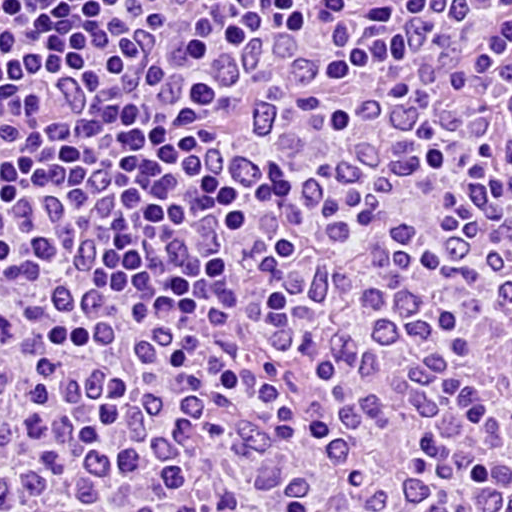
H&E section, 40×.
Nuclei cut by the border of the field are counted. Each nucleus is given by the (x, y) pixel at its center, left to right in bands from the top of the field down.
Nuclei:
(5, 39) (10, 6) (21, 19) (30, 4) (32, 34) (32, 61) (42, 22) (45, 3) (53, 63) (55, 43)
(60, 9) (62, 25) (73, 59) (76, 19) (77, 40) (90, 8) (90, 24) (99, 38) (108, 1) (116, 26)
(128, 47) (133, 6) (143, 39) (155, 19) (179, 54) (196, 48) (202, 26) (222, 11) (233, 33) (245, 2)
(251, 20) (251, 55) (265, 2) (277, 18) (283, 3) (284, 45) (294, 20) (325, 15) (334, 3) (340, 36)
(358, 56) (369, 32) (378, 50) (379, 13) (396, 46) (415, 5) (417, 31) (437, 3) (441, 39) (449, 56)
(458, 8) (480, 3) (482, 62) (496, 44) (506, 1) (506, 29) (1, 108) (6, 90) (14, 68) (15, 105)
(31, 104) (72, 92) (87, 127) (89, 80) (95, 106) (110, 113) (111, 92) (114, 64) (129, 113) (130, 80)
(142, 64) (144, 114) (154, 74) (160, 117) (171, 89) (184, 116) (201, 93) (222, 103) (225, 70) (262, 75)
(263, 117) (273, 93) (287, 114) (302, 71) (307, 103) (316, 122) (336, 68) (338, 119) (368, 110) (394, 70)
(399, 90) (404, 117) (421, 98) (426, 73) (449, 120) (457, 79) (477, 125) (506, 71) (509, 103) (8, 131)
(8, 172) (23, 182) (24, 164) (33, 141) (39, 177) (47, 153) (57, 130) (57, 173) (68, 153) (76, 175)
(89, 155) (98, 180) (105, 141) (106, 163) (120, 178) (128, 163) (131, 138) (142, 179) (148, 166) (156, 133)
(163, 186) (167, 153) (186, 143) (191, 164) (206, 135) (208, 184) (213, 161) (244, 171) (263, 191) (274, 171)
(281, 186) (290, 144) (324, 170) (348, 171) (367, 154) (382, 185) (403, 146) (403, 166) (425, 131) (426, 185)
(434, 158) (463, 160) (475, 171) (484, 149) (496, 187) (509, 151) (509, 184) (1, 220) (3, 249) (8, 192)
(22, 208) (26, 225) (42, 247) (53, 208) (64, 235) (77, 197) (82, 222) (85, 255) (102, 234) (105, 205)
(119, 223) (121, 238) (130, 197) (148, 249) (149, 230) (153, 212) (165, 233) (175, 213) (177, 251) (201, 202)
(206, 224) (208, 244) (226, 194) (235, 218) (258, 246) (269, 225) (283, 247) (293, 213) (311, 192) (330, 207)
(338, 230) (353, 197) (363, 216) (371, 202) (379, 254) (381, 214) (402, 232) (448, 201) (449, 222) (456, 247)
(463, 211) (470, 228) (477, 193) (494, 211) (502, 230) (11, 271) (30, 269) (35, 312) (62, 298) (91, 301)
(100, 276) (111, 258) (111, 310) (118, 279) (131, 259) (138, 311) (140, 279) (147, 293) (156, 266) (164, 303)
(179, 284) (186, 304) (191, 265) (200, 289) (215, 266) (217, 316) (218, 284) (227, 296) (253, 310) (268, 263)
(275, 275) (275, 300) (277, 319) (294, 283) (303, 313) (319, 284) (342, 282) (372, 298) (393, 281) (401, 259)
(407, 302) (428, 259) (446, 319) (449, 270) (469, 274) (471, 307) (493, 260) (504, 298) (5, 330) (5, 375)
(33, 344) (44, 365) (57, 333) (80, 335) (103, 332) (145, 351) (148, 377) (161, 335) (177, 357) (189, 343)
(193, 382) (214, 364) (228, 347) (228, 379) (247, 377) (269, 368) (280, 339) (289, 381) (307, 345) (326, 369)
(344, 347) (368, 363) (384, 330) (399, 383) (418, 328) (421, 375) (435, 363) (460, 346) (4, 433) (35, 425)
(39, 393) (63, 429) (72, 391) (82, 412) (87, 435) (94, 384) (108, 412) (115, 387) (135, 422) (151, 402)
(182, 430) (192, 406) (213, 428) (220, 400) (239, 447) (252, 435) (263, 415) (267, 392) (283, 431) (284, 412)
(314, 409) (318, 428) (338, 392) (349, 416) (369, 404) (381, 421) (422, 402) (429, 445) (448, 425) (450, 385)
(468, 395) (476, 412) (492, 433) (2, 487) (32, 482) (52, 461) (76, 448) (85, 489) (96, 463) (126, 458)
(144, 509) (158, 491) (162, 448) (172, 475) (185, 509) (204, 508) (227, 500) (267, 477) (295, 507) (296, 487)
(336, 450) (339, 501) (355, 477) (376, 500) (415, 489) (416, 465) (436, 508) (441, 496) (443, 452) (445, 470)
(459, 508) (462, 458) (479, 473) (489, 500) (501, 472) (509, 503)
The field holds 336 nuclei.